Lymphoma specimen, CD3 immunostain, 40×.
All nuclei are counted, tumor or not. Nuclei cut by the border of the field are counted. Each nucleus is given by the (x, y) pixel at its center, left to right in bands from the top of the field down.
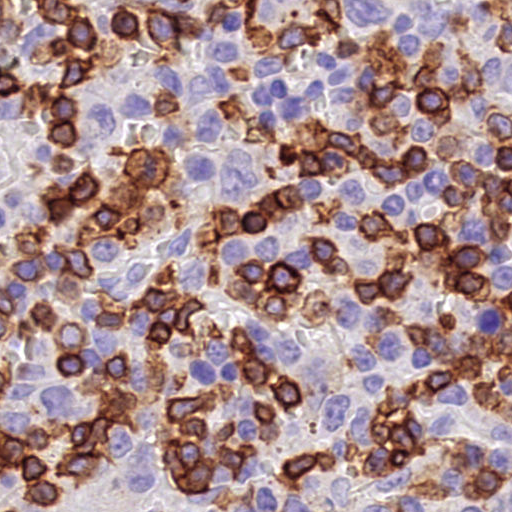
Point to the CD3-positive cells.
(55, 10), (57, 46), (81, 33), (124, 23), (161, 27), (217, 14), (259, 35), (291, 38), (432, 56), (7, 84)
(61, 107), (72, 73), (165, 104), (228, 107), (383, 93), (384, 123), (420, 77), (429, 102), (471, 80), (500, 125)
(62, 163), (63, 133), (82, 187), (136, 168), (149, 167), (309, 163), (332, 161), (341, 142), (388, 173), (414, 158)
(446, 147), (492, 185), (505, 157), (509, 187), (27, 247), (59, 207), (107, 218), (128, 226), (229, 220), (252, 221)
(268, 204), (289, 195), (321, 249), (374, 224), (426, 235), (452, 195), (506, 203), (5, 305), (25, 270), (40, 311)
(78, 262), (108, 319), (155, 299), (167, 316), (187, 313), (246, 292), (251, 271), (275, 305), (282, 277), (320, 309)
(338, 265), (366, 291), (393, 282), (466, 257), (468, 281), (1, 327), (69, 364), (71, 335), (115, 367), (159, 332)
(241, 340), (255, 371), (416, 333), (439, 380), (447, 320), (468, 366), (37, 438), (78, 433), (94, 435), (183, 407)
(194, 426), (225, 431), (264, 412), (287, 392), (380, 432), (401, 435), (413, 428), (484, 392), (13, 449), (32, 467)
(42, 492), (75, 465), (174, 464), (189, 452), (198, 474), (229, 457), (299, 464), (324, 459), (377, 459), (398, 457)
(486, 480)
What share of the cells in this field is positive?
49% (101 positive).